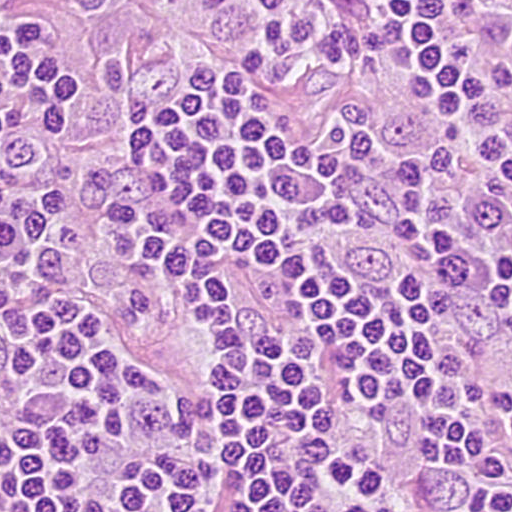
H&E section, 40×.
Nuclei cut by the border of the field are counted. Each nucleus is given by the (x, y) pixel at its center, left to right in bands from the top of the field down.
Nuclei:
(3, 44); (21, 62); (26, 33); (90, 3); (210, 3); (223, 52); (232, 22); (251, 60); (270, 2); (275, 36)
(300, 29); (325, 44); (333, 54); (335, 35); (350, 44); (358, 8); (373, 41); (393, 31); (400, 6); (401, 55)
(421, 31); (429, 6); (429, 56); (460, 8); (460, 52); (495, 32); (12, 117); (19, 79); (37, 94); (46, 69)
(54, 118); (65, 86); (102, 113); (114, 73); (137, 111); (153, 80); (164, 116); (191, 103); (201, 78); (230, 107)
(232, 82); (258, 103); (280, 66); (282, 123); (320, 81); (353, 112); (368, 64); (420, 86); (447, 75); (448, 102)
(472, 87); (484, 111); (500, 74); (6, 179); (19, 152); (63, 172); (102, 178); (131, 183); (138, 157); (139, 138)
(157, 152); (158, 181); (176, 138); (181, 168); (196, 154); (204, 180); (206, 129); (224, 156); (236, 182); (252, 130)
(252, 157); (260, 190); (274, 147); (286, 186); (300, 154); (326, 163); (336, 135); (359, 144); (399, 129); (409, 171)
(440, 158); (450, 131); (466, 164); (492, 147); (495, 185); (507, 167); (509, 129); (5, 232); (19, 207); (34, 224)
(53, 201); (67, 235); (91, 194); (113, 211); (122, 242); (126, 212); (151, 247); (158, 220); (178, 217); (180, 192)
(200, 204); (202, 248); (219, 228); (223, 208); (242, 239); (245, 210); (266, 222); (266, 251); (288, 238); (308, 216)
(336, 213); (363, 219); (365, 194); (406, 230); (410, 201); (419, 252); (437, 209); (442, 241); (486, 214); (2, 298)
(17, 277); (22, 256); (39, 293); (50, 264); (65, 310); (110, 272); (125, 315); (138, 299); (144, 269); (177, 260)
(190, 289); (201, 267); (204, 312); (216, 288); (221, 313); (240, 263); (267, 288); (286, 287); (292, 265); (293, 307)
(309, 288); (321, 262); (321, 308); (338, 286); (358, 305); (369, 262); (374, 290); (391, 312); (409, 287); (418, 312)
(438, 300); (451, 269); (474, 311); (500, 295); (503, 268); (2, 353); (15, 322); (21, 360); (43, 321); (43, 344)
(52, 372); (67, 345); (79, 376); (89, 324); (103, 360); (133, 376); (223, 377); (228, 338); (234, 358); (249, 321)
(261, 368); (267, 346); (291, 373); (302, 347); (325, 333); (343, 381); (344, 361); (345, 326); (354, 348); (372, 330)
(377, 358); (397, 340); (410, 367); (421, 345); (448, 364); (473, 346); (24, 438); (43, 407); (53, 431); (80, 412)
(89, 442); (108, 393); (113, 422); (149, 386); (151, 414); (181, 426); (183, 404); (201, 441); (203, 407); (226, 403)
(230, 427); (252, 405); (256, 435); (274, 413); (277, 393); (294, 418); (308, 396); (321, 419); (347, 395); (368, 384)
(377, 410); (393, 387); (398, 422); (423, 386); (433, 424); (444, 396); (454, 431); (472, 391); (473, 441); (500, 398)
(4, 454); (9, 483); (19, 506); (30, 462); (32, 486); (44, 504); (61, 448); (61, 480); (68, 504); (92, 506)
(131, 497); (132, 470); (150, 478); (165, 463); (179, 501); (186, 478); (203, 466); (232, 452); (235, 479); (239, 506)
(253, 463); (257, 489); (272, 505); (273, 452); (280, 480); (299, 495); (303, 467); (312, 450); (316, 508); (339, 469)
(354, 508); (357, 452); (368, 481); (381, 509); (428, 448); (441, 488); (453, 454); (477, 500); (489, 466); (499, 500)
The field holds 260 nuclei.